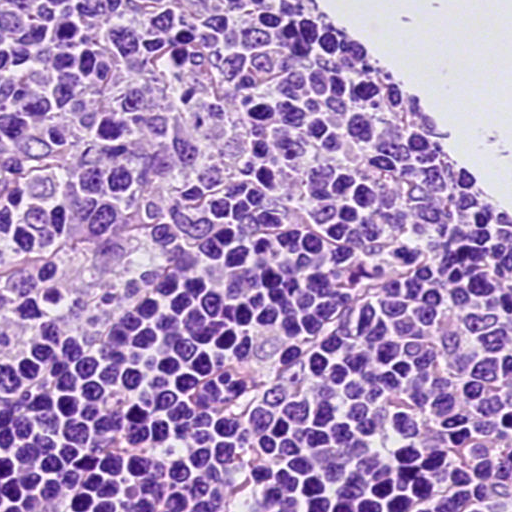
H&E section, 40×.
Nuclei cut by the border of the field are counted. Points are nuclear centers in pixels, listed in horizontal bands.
The field holds 347 nuclei.
Nuclei:
(2, 57), (9, 21), (19, 54), (34, 34), (44, 55), (45, 12), (56, 1), (63, 60), (65, 30), (85, 7)
(87, 61), (113, 3), (124, 39), (153, 43), (163, 20), (179, 55), (184, 36), (196, 57), (209, 40), (214, 57)
(215, 21), (230, 37), (235, 3), (254, 37), (261, 61), (269, 19), (285, 63), (289, 8), (290, 29), (299, 46)
(308, 30), (327, 63), (328, 42), (353, 49), (5, 90), (11, 125), (19, 94), (38, 106), (40, 76), (61, 95)
(67, 80), (77, 105), (88, 118), (101, 69), (134, 100), (157, 123), (187, 94), (215, 110), (232, 64), (245, 82)
(247, 99), (260, 111), (285, 88), (290, 112), (296, 79), (311, 104), (317, 81), (336, 85), (336, 103), (359, 127)
(366, 90), (394, 94), (413, 103), (13, 164), (36, 147), (42, 187), (56, 136), (90, 156), (90, 180), (108, 128)
(113, 150), (119, 178), (163, 162), (185, 151), (210, 177), (236, 190), (246, 168), (258, 129), (260, 147), (265, 175)
(290, 148), (316, 128), (319, 177), (332, 142), (342, 182), (382, 163), (394, 150), (416, 141), (427, 157), (431, 174)
(465, 178), (4, 219), (14, 196), (24, 239), (36, 217), (45, 236), (57, 218), (70, 194), (86, 207), (101, 218)
(107, 254), (151, 209), (163, 234), (191, 224), (192, 193), (209, 248), (220, 207), (224, 235), (236, 255), (239, 209)
(248, 225), (254, 196), (261, 244), (269, 219), (290, 240), (311, 242), (320, 194), (324, 214), (338, 230), (341, 253)
(348, 212), (354, 237), (363, 195), (369, 230), (373, 249), (387, 198), (394, 219), (408, 254), (416, 192), (427, 211)
(466, 200), (470, 253), (479, 219), (482, 236), (497, 250), (503, 219), (504, 234), (2, 300), (20, 284), (28, 309)
(47, 270), (51, 295), (107, 298), (131, 287), (147, 307), (149, 277), (166, 283), (180, 258), (180, 303), (193, 318)
(195, 286), (211, 303), (227, 311), (233, 290), (243, 314), (249, 278), (256, 299), (267, 314), (270, 278), (276, 294)
(287, 308), (288, 268), (290, 284), (302, 260), (305, 300), (317, 281), (325, 309), (333, 294), (344, 317), (365, 318)
(377, 270), (392, 288), (392, 307), (411, 288), (423, 273), (427, 314), (432, 297), (446, 262), (455, 275), (459, 295)
(480, 284), (498, 270), (505, 302), (508, 261), (3, 338), (8, 378), (28, 368), (42, 352), (50, 332), (58, 367)
(66, 381), (72, 349), (86, 366), (92, 337), (108, 374), (117, 355), (119, 335), (129, 321), (131, 378), (134, 357)
(144, 337), (150, 361), (159, 381), (164, 322), (169, 364), (170, 338), (186, 348), (186, 381), (201, 363), (210, 330)
(218, 358), (224, 377), (226, 338), (242, 346), (270, 345), (289, 354), (290, 325), (293, 371), (311, 323), (317, 363)
(331, 343), (337, 372), (356, 361), (367, 377), (377, 331), (387, 351), (387, 378), (402, 367), (404, 325), (412, 347)
(418, 332), (423, 358), (440, 382), (450, 341), (478, 323), (485, 369), (492, 339), (507, 364), (4, 437), (6, 415)
(23, 426), (41, 402), (44, 443), (47, 422), (68, 404), (75, 431), (89, 412), (92, 390), (108, 423), (136, 413)
(138, 433), (144, 398), (159, 430), (165, 399), (179, 411), (182, 430), (201, 400), (201, 436), (202, 420), (212, 388)
(225, 427), (237, 387), (242, 436), (261, 419), (267, 442), (273, 396), (279, 428), (289, 447), (296, 410), (300, 433)
(317, 438), (322, 414), (325, 391), (340, 432), (353, 389), (357, 411), (366, 426), (373, 393), (400, 421), (411, 428)
(419, 396), (442, 404), (454, 420), (459, 435), (473, 388), (485, 426), (490, 405), (500, 435), (507, 420), (5, 467)
(11, 489), (13, 509), (27, 452), (30, 480), (31, 501), (49, 489), (51, 464), (68, 452), (69, 478), (81, 501)
(86, 462), (92, 481), (104, 506), (108, 488), (111, 463), (131, 491), (137, 464), (144, 505), (153, 487), (158, 469)
(175, 501), (179, 471), (198, 487), (200, 457), (200, 507), (212, 471), (216, 497), (224, 450), (261, 472), (271, 495)
(286, 479), (288, 505), (300, 465), (312, 486), (319, 505), (334, 470), (342, 507), (352, 486), (358, 448), (368, 506)
(369, 462), (381, 472), (382, 488), (399, 504), (401, 485), (406, 454), (407, 472), (421, 487), (434, 460), (446, 506)
(460, 476), (461, 497), (478, 451), (479, 490), (483, 469), (501, 488), (502, 470)